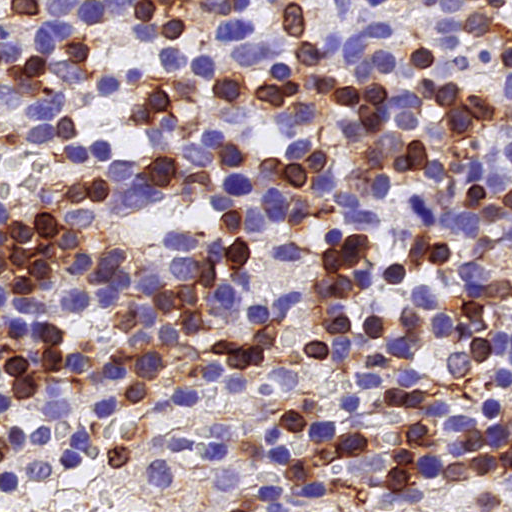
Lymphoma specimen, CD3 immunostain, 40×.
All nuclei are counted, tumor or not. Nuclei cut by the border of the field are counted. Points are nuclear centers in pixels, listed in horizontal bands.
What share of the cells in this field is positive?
44% (101 positive).
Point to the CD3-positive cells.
(25, 6) (76, 50) (144, 9) (173, 28) (216, 5) (293, 19) (308, 53) (422, 56) (478, 23) (495, 3)
(507, 57) (23, 81) (34, 65) (140, 114) (158, 99) (185, 86) (227, 89) (269, 94) (290, 88) (324, 85)
(346, 95) (368, 118) (374, 92) (426, 87) (446, 94) (458, 119) (478, 106) (66, 128) (98, 189) (162, 171)
(198, 178) (231, 155) (269, 171) (295, 174) (314, 160) (349, 129) (374, 156) (400, 163) (416, 154) (22, 233)
(45, 224) (45, 250) (75, 192) (186, 193) (232, 221) (236, 254) (298, 212) (354, 248) (418, 248) (439, 253)
(474, 195) (490, 211) (507, 200) (17, 256) (21, 285) (40, 269) (79, 264) (107, 265) (163, 299) (188, 294)
(208, 277) (323, 287) (329, 260) (342, 286) (394, 273) (472, 309) (497, 288) (15, 365) (51, 334) (51, 359)
(125, 320) (149, 365) (192, 323) (225, 347) (235, 360) (253, 354) (266, 334) (316, 349) (338, 323) (373, 327)
(375, 360) (410, 323) (468, 329) (479, 349) (22, 387) (136, 392) (292, 421) (308, 405) (352, 442) (394, 397)
(414, 399) (417, 431) (470, 439) (496, 435) (117, 455) (298, 471) (397, 478) (402, 455) (456, 472) (482, 463)
(484, 501)